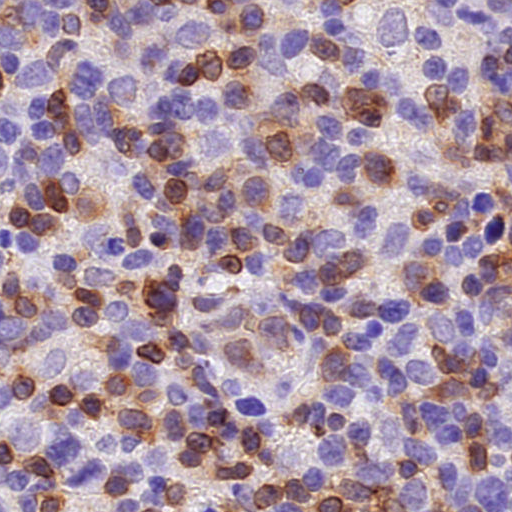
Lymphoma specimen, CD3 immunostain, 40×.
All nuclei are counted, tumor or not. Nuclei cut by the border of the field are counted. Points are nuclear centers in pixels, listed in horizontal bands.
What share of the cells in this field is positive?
41%: 104 of 254.
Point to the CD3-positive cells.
(58, 52); (71, 24); (95, 18); (97, 4); (188, 0); (209, 63); (218, 6); (241, 57); (251, 17); (324, 47)
(508, 56); (57, 105); (162, 126); (188, 74); (235, 95); (315, 92); (364, 107); (435, 96); (486, 127); (488, 66)
(28, 153); (71, 144); (120, 139); (134, 134); (156, 152); (172, 144); (175, 190); (216, 179); (255, 191); (279, 147)
(377, 167); (483, 153); (508, 141); (55, 197); (86, 206); (128, 218); (132, 236); (226, 200); (242, 238); (273, 234)
(296, 249); (346, 198); (424, 216); (439, 206); (455, 230); (10, 284); (25, 306); (84, 316); (89, 297); (126, 287)
(160, 297); (174, 276); (230, 263); (309, 318); (329, 274); (351, 262); (363, 308); (413, 275); (435, 292); (471, 286)
(488, 269); (498, 292); (151, 352); (177, 339); (183, 359); (202, 381); (238, 353); (271, 326); (281, 342); (319, 344)
(331, 324); (333, 365); (455, 364); (478, 376); (22, 386); (60, 393); (91, 405); (116, 385); (133, 419); (147, 395)
(173, 425); (198, 441); (216, 417); (229, 430); (250, 440); (300, 414); (336, 421); (408, 417); (452, 388); (472, 425)
(4, 453); (37, 466); (49, 505); (115, 486); (175, 492); (188, 459); (235, 470); (266, 455); (267, 494); (296, 491)
(330, 504); (354, 490); (407, 468); (477, 456)
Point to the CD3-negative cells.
(8, 62); (9, 38); (30, 14); (50, 24); (58, 3); (119, 25); (121, 49); (141, 13); (152, 57); (168, 12)
(192, 34); (266, 42); (293, 42); (329, 7); (333, 27); (352, 58); (392, 27); (427, 38); (438, 14); (447, 2)
(470, 15); (498, 4); (506, 35); (32, 75); (35, 108); (82, 117); (90, 74); (102, 115); (122, 90); (164, 104)
(173, 69); (182, 106); (205, 110); (273, 65); (285, 110); (328, 126); (370, 78); (406, 108); (425, 123); (433, 68)
(457, 79); (465, 122); (503, 81); (504, 111); (2, 161); (7, 131); (7, 185); (42, 130); (51, 160); (69, 182)
(143, 185); (179, 166); (253, 149); (313, 177); (319, 150); (331, 159); (346, 167); (358, 136); (418, 185); (456, 155)
(5, 237); (18, 216); (26, 241); (33, 196); (41, 223); (114, 246); (156, 237); (164, 224); (193, 228); (216, 239)
(291, 209); (326, 241); (365, 222); (394, 239); (432, 245); (452, 255); (460, 209); (472, 247); (482, 202); (494, 229)
(53, 319); (64, 262); (98, 276); (116, 311); (137, 258); (206, 303); (233, 318); (255, 263); (305, 281); (332, 294)
(394, 309); (485, 311); (3, 355); (10, 327); (39, 333); (52, 364); (83, 380); (120, 358); (136, 330); (143, 373)
(199, 343); (355, 375); (356, 341); (373, 329); (384, 367); (395, 383); (402, 339); (420, 371); (440, 326); (464, 321)
(464, 349); (490, 358); (4, 396); (24, 434); (36, 402); (73, 416); (107, 443); (129, 443); (176, 393); (196, 416)
(232, 386); (250, 406); (265, 426); (317, 414); (339, 395); (359, 431); (373, 394); (432, 414); (448, 434); (458, 410)
(497, 432); (15, 479); (30, 497); (63, 450); (87, 473); (127, 505); (129, 470); (156, 483); (243, 495); (287, 507)
(313, 478); (332, 449); (376, 473); (413, 494); (419, 451); (447, 475); (463, 489); (470, 508); (491, 493); (497, 459)